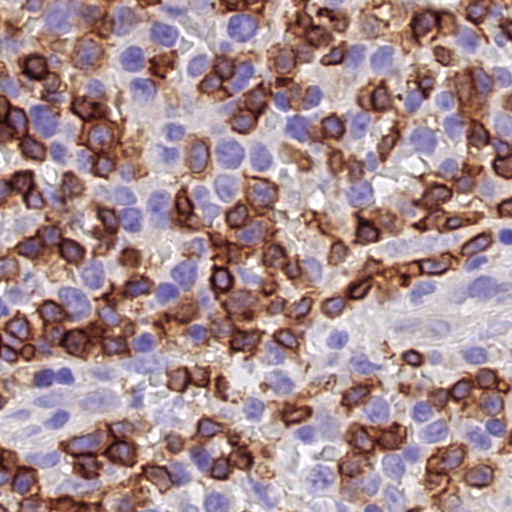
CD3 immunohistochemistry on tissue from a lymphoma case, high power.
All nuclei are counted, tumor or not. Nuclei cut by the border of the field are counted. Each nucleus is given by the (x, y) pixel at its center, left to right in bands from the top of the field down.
58% of the counted nuclei are positive (127 positive).
Positive:
(54, 60) (86, 54) (88, 12) (105, 28) (146, 1) (233, 4) (255, 5) (285, 59) (298, 18) (305, 52)
(318, 36) (334, 55) (368, 24) (423, 22) (442, 54) (447, 22) (474, 11) (507, 28) (3, 107) (17, 122)
(36, 65) (51, 83) (55, 96) (83, 106) (163, 64) (210, 83) (223, 66) (242, 122) (256, 99) (295, 91)
(310, 97) (333, 126) (365, 95) (380, 99) (426, 82) (464, 86) (481, 85) (3, 189) (21, 180) (32, 148)
(72, 185) (100, 137) (104, 166) (197, 156) (304, 163) (335, 160) (355, 169) (386, 144) (465, 184) (478, 135)
(500, 145) (503, 166) (30, 247) (34, 199) (50, 235) (71, 250) (107, 220) (183, 206) (219, 239) (236, 215)
(251, 232) (259, 192) (275, 254) (337, 253) (368, 232) (429, 220) (436, 195) (453, 222) (477, 243) (505, 208)
(7, 267) (50, 311) (129, 257) (137, 286) (184, 309) (221, 278) (240, 300) (277, 304) (292, 266) (301, 306)
(334, 304) (361, 288) (372, 266) (408, 268) (436, 265) (8, 353) (20, 328) (26, 351) (43, 347) (54, 332)
(76, 342) (114, 345) (128, 329) (178, 378) (200, 374) (222, 327) (246, 339) (286, 338) (411, 357) (485, 378)
(86, 443) (121, 428) (174, 442) (210, 427) (233, 438) (296, 413) (356, 394) (362, 441) (390, 438) (439, 397)
(461, 389) (491, 403) (3, 475) (8, 457) (24, 479) (32, 504) (69, 504) (87, 464) (121, 453) (124, 504)
(165, 474) (219, 468) (240, 457) (354, 463) (436, 482) (452, 458) (479, 475)